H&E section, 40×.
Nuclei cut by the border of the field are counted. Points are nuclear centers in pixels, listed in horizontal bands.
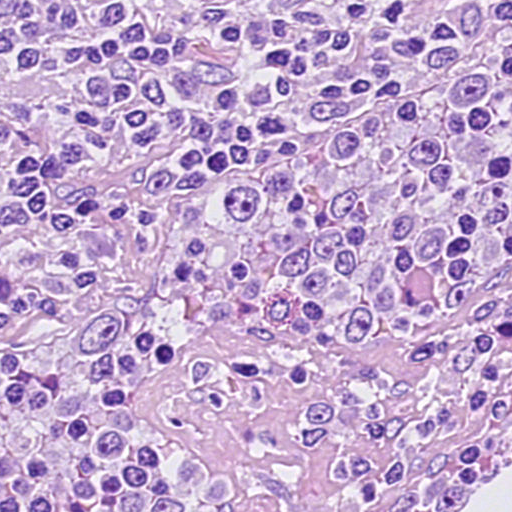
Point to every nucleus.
(5, 44), (22, 9), (27, 58), (29, 28), (52, 11), (68, 16), (73, 54), (93, 54), (109, 47), (112, 14)
(133, 32), (139, 53), (159, 56), (163, 37), (180, 44), (212, 15), (230, 33), (256, 32), (277, 56), (278, 27)
(301, 45), (308, 17), (319, 58), (322, 37), (340, 40), (355, 10), (380, 53), (381, 35), (393, 11), (400, 48)
(415, 45), (441, 55), (442, 32), (471, 20), (503, 10), (18, 110), (49, 64), (86, 118), (96, 85), (108, 123)
(121, 69), (121, 92), (135, 117), (152, 91), (175, 118), (183, 83), (211, 73), (224, 98), (260, 94), (270, 126)
(282, 85), (298, 64), (328, 109), (330, 91), (359, 85), (371, 125), (380, 70), (388, 88), (408, 110), (456, 122)
(467, 89), (478, 118), (507, 65), (3, 131), (25, 186), (27, 165), (51, 168), (63, 191), (70, 153), (94, 138)
(138, 175), (146, 134), (158, 181), (190, 159), (191, 181), (200, 128), (217, 161), (225, 131), (238, 153), (243, 134)
(262, 155), (279, 182), (287, 148), (345, 141), (386, 155), (408, 189), (425, 151), (440, 172), (499, 167), (12, 214)
(36, 201), (61, 221), (87, 206), (118, 211), (144, 218), (195, 245), (241, 202), (285, 240), (295, 203), (319, 218)
(327, 244), (342, 203), (355, 235), (402, 226), (429, 248), (457, 246), (467, 223), (494, 202), (508, 244), (3, 319)
(4, 289), (18, 305), (47, 306), (69, 259), (84, 278), (127, 305), (183, 270), (191, 306), (200, 275), (219, 311)
(239, 270), (245, 309), (251, 289), (279, 309), (294, 263), (311, 309), (314, 282), (345, 262), (375, 277), (384, 298)
(403, 260), (426, 309), (457, 268), (458, 293), (484, 310), (498, 277), (8, 363), (22, 376), (49, 383), (99, 333)
(101, 367), (127, 362), (144, 341), (164, 353), (198, 370), (244, 368), (261, 333), (297, 374), (301, 325), (323, 338)
(358, 324), (368, 372), (401, 323), (423, 351), (441, 346), (464, 358), (483, 342), (490, 372), (505, 328), (14, 392)
(38, 400), (57, 428), (76, 429), (108, 442), (113, 397), (176, 421), (196, 394), (215, 399), (267, 437), (312, 435)
(318, 413), (351, 399), (372, 410), (374, 428), (393, 427), (399, 388), (425, 427), (443, 416), (477, 399), (498, 408)
(4, 467), (8, 504), (20, 485), (36, 468), (39, 505), (75, 507), (83, 489), (86, 464), (108, 499), (111, 484)
(131, 502), (134, 475), (146, 457), (159, 486), (167, 505), (187, 470), (216, 491), (274, 486), (340, 470), (361, 466)
(368, 491), (394, 472), (404, 503), (438, 463), (448, 497), (467, 475), (469, 454)
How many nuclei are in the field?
The field holds 207 nuclei.